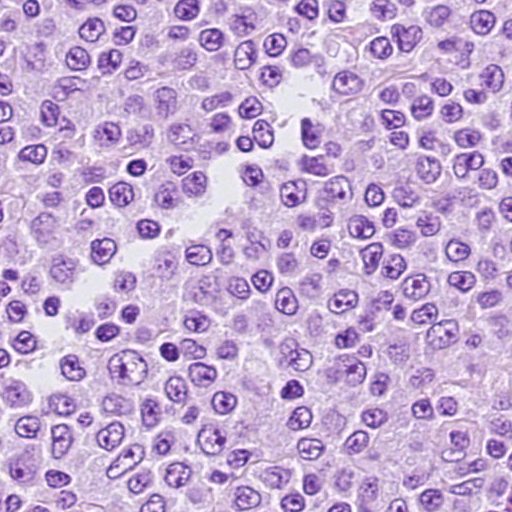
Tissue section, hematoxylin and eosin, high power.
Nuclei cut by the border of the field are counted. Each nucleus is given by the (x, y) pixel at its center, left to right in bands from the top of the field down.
The field holds 205 nuclei.
Nuclei:
(2, 46) (7, 24) (30, 7) (33, 56) (76, 58) (88, 1) (90, 29) (108, 60) (123, 12) (123, 34)
(178, 31) (185, 57) (186, 9) (210, 38) (243, 21) (245, 54) (274, 43) (292, 24) (300, 56) (307, 9)
(336, 10) (380, 46) (382, 8) (405, 35) (406, 1) (437, 14) (449, 43) (464, 54) (479, 1) (481, 21)
(507, 28) (4, 84) (5, 111) (49, 112) (66, 86) (66, 127) (134, 103) (135, 69) (163, 100) (216, 100)
(219, 121) (249, 107) (269, 75) (346, 82) (367, 122) (389, 94) (392, 118) (408, 89) (421, 106) (440, 86)
(450, 111) (473, 95) (491, 77) (492, 121) (6, 134) (33, 153) (54, 179) (60, 153) (91, 173) (106, 133)
(136, 167) (140, 135) (179, 163) (181, 134) (194, 183) (244, 143) (251, 174) (262, 134) (309, 133) (312, 164)
(332, 148) (338, 187) (398, 138) (427, 139) (427, 168) (466, 136) (466, 163) (488, 178) (507, 165) (1, 210)
(8, 246) (43, 223) (51, 198) (94, 196) (101, 249) (120, 193) (148, 228) (166, 195) (197, 254) (224, 234)
(224, 253) (284, 238) (292, 192) (305, 221) (319, 247) (324, 216) (360, 227) (373, 195) (389, 216) (401, 236)
(403, 194) (427, 223) (442, 204) (456, 250) (484, 217) (506, 207) (3, 288) (9, 273) (15, 310) (30, 283)
(51, 304) (61, 267) (105, 306) (125, 281) (128, 312) (165, 265) (207, 289) (238, 287) (262, 279) (286, 261)
(286, 301) (310, 284) (342, 300) (371, 256) (381, 301) (392, 266) (398, 311) (415, 285) (424, 313) (461, 279)
(486, 268) (488, 297) (4, 357) (23, 342) (70, 367) (85, 322) (106, 331) (128, 367) (142, 333) (168, 351)
(191, 348) (196, 321) (201, 373) (226, 349) (240, 322) (294, 354) (346, 337) (346, 369) (364, 350) (365, 322)
(378, 382) (396, 350) (421, 375) (442, 333) (472, 340) (15, 394) (26, 426) (60, 403) (60, 439) (84, 418)
(110, 435) (117, 404) (149, 412) (163, 442) (175, 388) (191, 414) (210, 438) (223, 401) (291, 389) (299, 418)
(309, 447) (333, 420) (355, 441) (373, 417) (421, 408) (446, 405) (458, 438) (494, 447) (499, 424) (501, 400)
(12, 502) (22, 466) (37, 509) (57, 478) (65, 499) (124, 460) (139, 481) (154, 504) (176, 473) (217, 476)
(237, 456) (246, 496) (274, 476) (293, 502) (310, 483) (339, 507) (343, 479) (367, 488) (397, 505) (410, 481)
(430, 498) (452, 455) (467, 486) (476, 465) (497, 486)